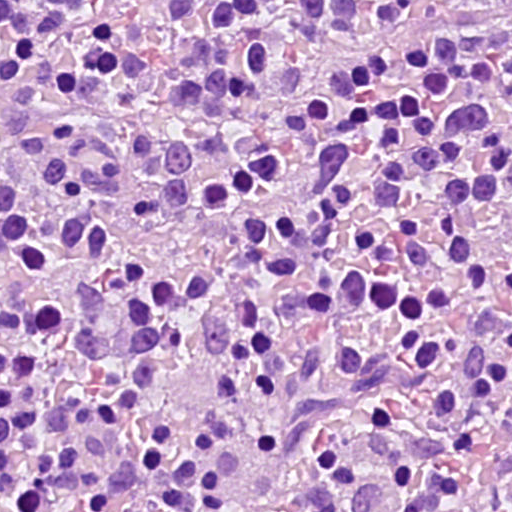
Tissue section, hematoxylin and eosin, high power.
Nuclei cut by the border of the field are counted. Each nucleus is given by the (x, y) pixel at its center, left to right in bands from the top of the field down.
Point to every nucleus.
(4, 9), (18, 22), (24, 47), (50, 22), (56, 0), (75, 3), (91, 56), (102, 31), (106, 61), (131, 32)
(178, 7), (186, 61), (200, 50), (221, 14), (221, 56), (244, 4), (251, 32), (256, 56), (305, 31), (312, 6)
(339, 24), (342, 7), (387, 12), (402, 2), (417, 57), (445, 50), (470, 43), (498, 40), (9, 68), (17, 122)
(24, 94), (43, 72), (65, 81), (86, 86), (125, 98), (132, 65), (171, 73), (185, 93), (212, 107), (216, 82)
(234, 85), (252, 91), (289, 80), (294, 122), (318, 109), (341, 84), (346, 126), (358, 115), (360, 75), (364, 96)
(376, 64), (386, 109), (408, 106), (422, 125), (433, 105), (435, 82), (455, 70), (464, 118), (481, 70), (507, 64)
(508, 89), (32, 144), (54, 171), (62, 130), (71, 188), (76, 147), (87, 176), (101, 148), (105, 185), (110, 169)
(142, 143), (174, 191), (178, 157), (209, 143), (242, 180), (246, 144), (263, 165), (331, 160), (361, 145), (389, 137)
(392, 171), (427, 157), (449, 149), (456, 189), (484, 186), (491, 139), (500, 157), (5, 198), (14, 226), (47, 226)
(71, 232), (96, 240), (140, 207), (215, 192), (253, 254), (255, 229), (285, 226), (299, 238), (311, 217), (320, 235)
(328, 208), (342, 194), (342, 240), (343, 224), (360, 213), (364, 239), (382, 252), (385, 194), (408, 225), (416, 253)
(447, 225), (459, 248), (8, 319), (32, 257), (47, 316), (89, 297), (117, 283), (133, 271), (138, 312), (160, 293)
(195, 287), (248, 314), (282, 266), (284, 310), (318, 301), (324, 282), (338, 264), (353, 287), (362, 265), (381, 269)
(383, 295), (408, 306), (437, 298), (475, 275), (508, 279), (22, 365), (29, 322), (91, 344), (95, 374), (112, 379)
(144, 340), (144, 372), (172, 335), (214, 334), (239, 351), (260, 342), (273, 365), (312, 361), (349, 360), (369, 379)
(372, 362), (410, 338), (426, 354), (450, 344), (473, 363), (483, 321), (498, 371), (509, 338), (3, 429), (4, 397)
(22, 420), (26, 441), (29, 393), (56, 418), (73, 400), (82, 414), (95, 446), (107, 413), (128, 397), (160, 433)
(202, 441), (209, 416), (219, 429), (225, 387), (265, 384), (265, 441), (295, 435), (315, 404), (320, 441), (378, 443)
(379, 417), (395, 409), (427, 446), (444, 402), (463, 441), (482, 386), (2, 458), (4, 481), (27, 501), (38, 484)
(45, 463), (66, 479), (67, 457), (88, 478), (98, 502), (122, 478), (151, 459), (173, 496), (186, 469), (210, 480)
(211, 501), (228, 463), (320, 498), (327, 458), (343, 475), (364, 498), (393, 457), (401, 475), (423, 503), (444, 483)
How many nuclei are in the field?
The field holds 210 nuclei.